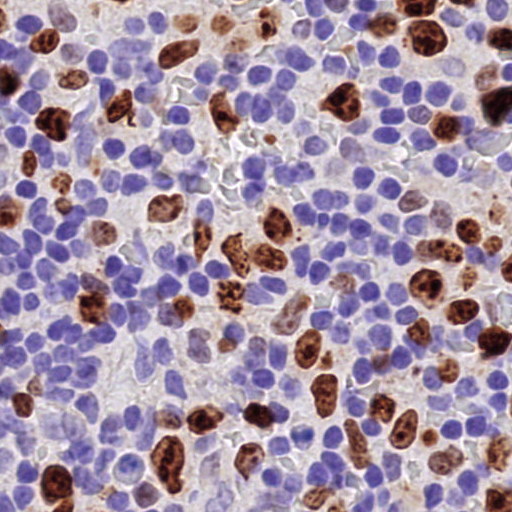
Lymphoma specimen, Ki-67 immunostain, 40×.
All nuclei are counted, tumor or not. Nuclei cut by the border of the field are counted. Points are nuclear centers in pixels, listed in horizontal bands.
Positive:
(3, 21), (44, 40), (61, 18), (71, 53), (176, 52), (185, 22), (222, 25), (268, 20), (336, 4), (383, 24)
(416, 7), (426, 38), (463, 2), (500, 36), (8, 81), (53, 123), (74, 78), (119, 105), (222, 113), (343, 101)
(419, 112), (444, 126), (486, 75), (497, 103), (27, 163), (62, 182), (351, 150), (8, 210), (62, 204), (101, 232)
(164, 208), (200, 236), (235, 254), (277, 225), (411, 201), (429, 250), (440, 213), (452, 252), (468, 229), (492, 244)
(496, 212), (91, 308), (93, 284), (168, 315), (184, 305), (229, 295), (269, 257), (290, 315), (343, 282), (426, 287)
(461, 309), (466, 276), (506, 269), (198, 345), (224, 346), (256, 345), (306, 348), (380, 364), (417, 336), (441, 373)
(495, 338), (22, 404), (34, 386), (166, 418), (203, 418), (257, 415), (323, 393), (355, 442), (382, 407), (404, 429)
(429, 436), (55, 482), (65, 506), (144, 493), (168, 461), (247, 457), (316, 497), (439, 463), (453, 454), (498, 499)
(500, 450)
29% of the counted nuclei are positive (81 positive).